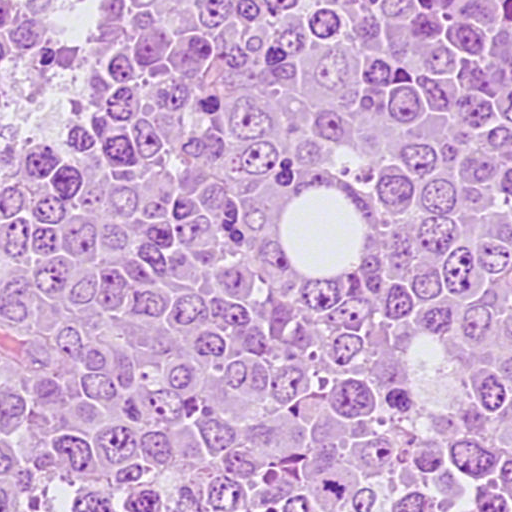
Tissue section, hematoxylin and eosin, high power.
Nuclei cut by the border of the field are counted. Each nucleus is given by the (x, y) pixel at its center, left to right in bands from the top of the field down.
The field holds 145 nuclei.
Nuclei:
(1, 51); (3, 15); (24, 33); (46, 55); (66, 55); (111, 9); (143, 19); (151, 47); (189, 55); (212, 11)
(236, 57); (247, 9); (254, 43); (275, 55); (278, 5); (290, 40); (323, 22); (366, 27); (393, 7); (424, 26)
(425, 2); (439, 59); (467, 37); (507, 9); (75, 106); (97, 84); (98, 125); (120, 67); (120, 103); (171, 95)
(208, 103); (248, 119); (284, 70); (330, 124); (331, 69); (366, 101); (378, 73); (401, 75); (403, 103); (431, 92)
(470, 76); (474, 108); (41, 163); (66, 180); (80, 138); (119, 148); (145, 138); (194, 146); (213, 145); (259, 157)
(284, 172); (306, 153); (365, 174); (394, 189); (417, 155); (448, 152); (482, 171); (497, 136); (507, 181); (10, 202)
(16, 237); (43, 240); (48, 209); (78, 238); (114, 235); (124, 200); (153, 210); (160, 233); (181, 207); (191, 228)
(212, 195); (229, 214); (236, 235); (255, 218); (275, 255); (401, 251); (436, 234); (439, 196); (14, 286); (14, 310)
(51, 277); (83, 289); (110, 289); (136, 271); (148, 302); (152, 257); (189, 308); (229, 311); (231, 279); (321, 294)
(350, 311); (370, 271); (398, 301); (426, 284); (458, 270); (485, 297); (492, 256); (11, 343); (70, 342); (94, 360)
(123, 369); (179, 375); (209, 343); (236, 374); (254, 341); (258, 376); (278, 321); (286, 383); (301, 337); (345, 347)
(437, 320); (476, 321); (10, 403); (46, 387); (97, 386); (118, 443); (131, 410); (155, 445); (166, 403); (190, 405)
(217, 434); (352, 398); (398, 399); (491, 393); (2, 500); (4, 462); (23, 479); (41, 462); (73, 450); (93, 503)
(129, 472); (141, 501); (223, 494); (269, 476); (291, 471); (292, 458); (296, 504); (334, 487); (363, 499); (376, 451)
(409, 503); (427, 461); (472, 457); (489, 498); (505, 470)